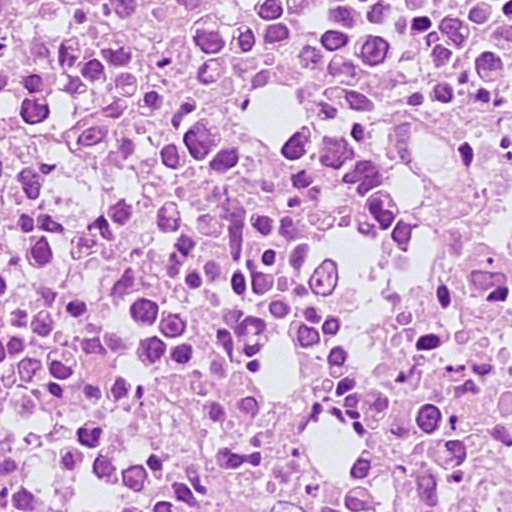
H&E section, 40×.
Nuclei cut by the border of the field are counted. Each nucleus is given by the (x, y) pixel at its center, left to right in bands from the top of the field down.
The field holds 176 nuclei.
Nuclei:
(2, 44) (39, 51) (47, 10) (68, 52) (79, 16) (105, 9) (115, 55) (124, 6) (171, 57) (190, 3)
(208, 40) (246, 40) (269, 9) (275, 32) (309, 55) (332, 39) (343, 15) (373, 50) (377, 12) (400, 24)
(407, 56) (414, 3) (420, 22) (430, 37) (440, 54) (451, 28) (477, 14) (486, 61) (503, 32) (507, 7)
(2, 79) (32, 82) (33, 110) (72, 83) (91, 69) (114, 108) (125, 84) (150, 98) (181, 113) (211, 70)
(261, 78) (328, 109) (340, 68) (358, 101) (416, 98) (442, 92) (463, 76) (482, 95) (29, 182) (46, 167)
(92, 134) (126, 147) (169, 155) (198, 140) (224, 159) (267, 185) (296, 144) (300, 179) (335, 151) (356, 131)
(363, 175) (403, 141) (465, 152) (504, 141) (508, 156) (25, 222) (40, 250) (48, 223) (83, 245) (102, 227)
(120, 212) (168, 217) (183, 244) (208, 225) (234, 224) (262, 224) (286, 227) (294, 200) (298, 255) (313, 192)
(344, 220) (367, 229) (381, 213) (401, 231) (1, 285) (13, 260) (18, 318) (47, 296) (75, 307) (123, 282)
(143, 311) (173, 264) (192, 279) (210, 270) (232, 317) (237, 282) (259, 282) (268, 257) (278, 308) (281, 283)
(300, 290) (311, 314) (323, 277) (403, 317) (442, 295) (498, 293) (1, 352) (9, 376) (14, 345) (27, 368)
(42, 323) (59, 369) (92, 345) (93, 327) (114, 342) (152, 347) (172, 325) (180, 352) (218, 365) (225, 341)
(249, 325) (251, 348) (253, 365) (306, 335) (330, 325) (336, 355) (410, 368) (427, 341) (455, 368) (461, 336)
(480, 368) (483, 342) (502, 355) (27, 405) (32, 439) (54, 388) (88, 435) (91, 391) (118, 388) (138, 391)
(217, 412) (248, 405) (255, 441) (311, 415) (327, 384) (337, 413) (343, 385) (350, 400) (351, 413) (357, 427)
(379, 403) (398, 429) (428, 417) (452, 420) (468, 385) (501, 435) (505, 403) (2, 496) (6, 465) (22, 499)
(67, 461) (102, 466) (133, 476) (153, 462) (162, 506) (182, 492) (193, 478) (234, 457) (285, 506) (310, 487)
(327, 509) (358, 499) (360, 468) (426, 487) (454, 476) (455, 451)